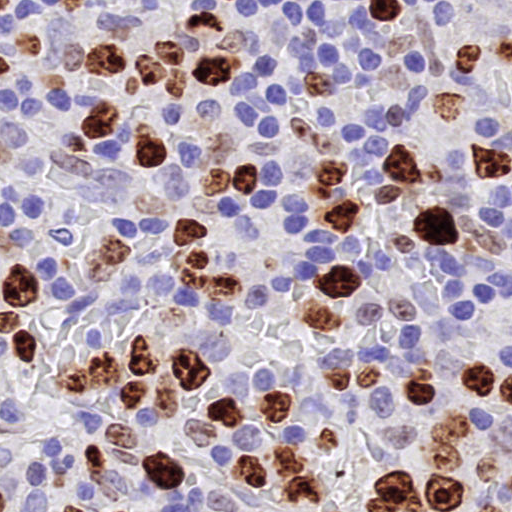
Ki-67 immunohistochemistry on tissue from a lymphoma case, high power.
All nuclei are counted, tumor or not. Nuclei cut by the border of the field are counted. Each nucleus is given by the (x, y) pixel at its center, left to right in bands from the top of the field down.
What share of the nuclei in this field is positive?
45% (99 positive).
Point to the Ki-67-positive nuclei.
(3, 3), (27, 42), (71, 4), (72, 55), (104, 59), (117, 21), (168, 52), (186, 40), (204, 19), (231, 41)
(309, 35), (384, 9), (399, 44), (428, 45), (467, 57), (505, 50), (3, 66), (53, 80), (99, 120), (131, 84)
(149, 69), (175, 83), (212, 70), (318, 84), (394, 76), (394, 115), (447, 106), (71, 162), (74, 142), (149, 150)
(216, 181), (220, 147), (244, 177), (262, 148), (300, 128), (319, 189), (321, 143), (331, 171), (402, 164), (434, 172)
(489, 161), (113, 249), (149, 203), (187, 230), (203, 204), (341, 215), (386, 193), (403, 244), (436, 226), (468, 224)
(492, 240), (19, 285), (97, 267), (192, 277), (197, 258), (224, 285), (270, 263), (319, 314), (337, 280), (368, 313)
(401, 309), (7, 320), (24, 345), (70, 377), (103, 369), (140, 356), (187, 367), (337, 378), (367, 375), (478, 378)
(120, 434), (131, 393), (166, 394), (199, 432), (224, 411), (247, 437), (274, 405), (326, 439), (399, 435), (418, 392)
(440, 432), (457, 424), (506, 389), (1, 502), (70, 508), (93, 459), (106, 490), (124, 456), (162, 470), (217, 500)
(249, 470), (286, 460), (299, 488), (379, 505), (394, 486), (413, 504), (442, 456), (443, 491), (486, 468)